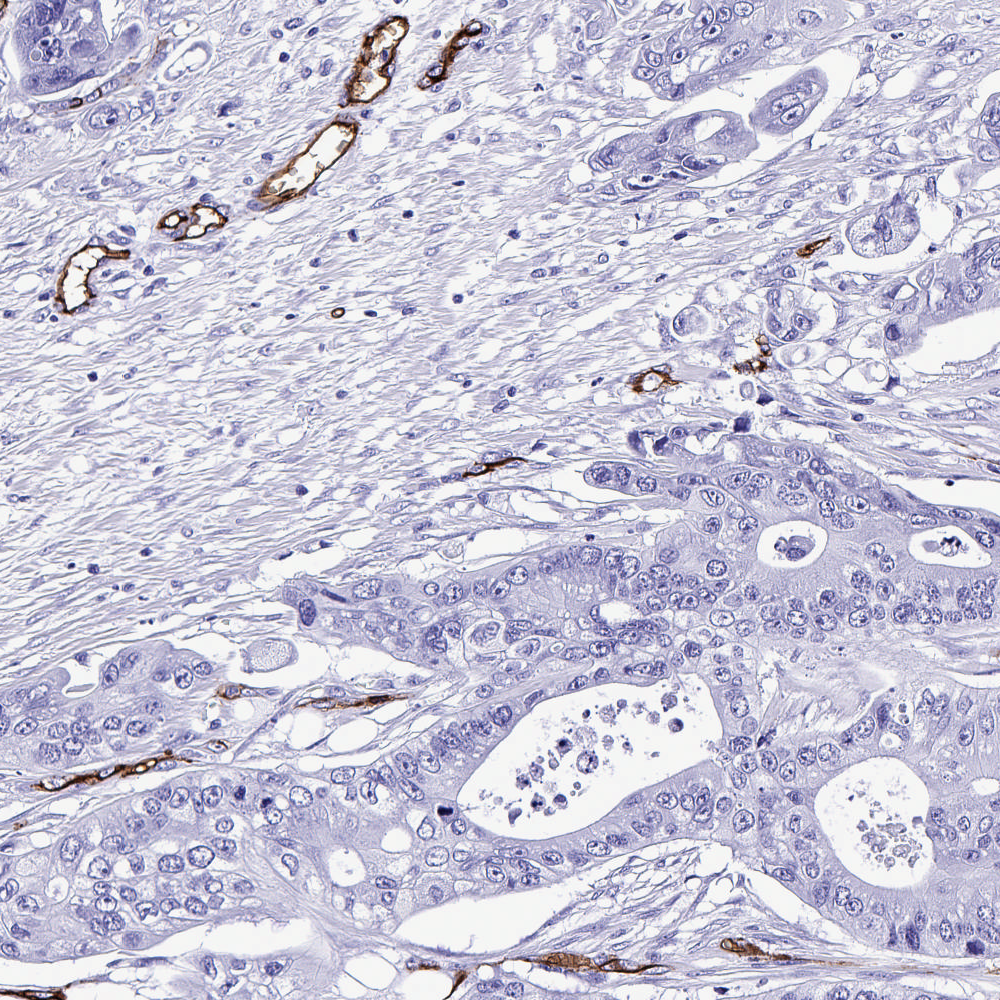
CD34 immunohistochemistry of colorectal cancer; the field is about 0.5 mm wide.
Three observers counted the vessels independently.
The field holds about 18 CD34-positive vessels, or roughly 70 per mm². The observers' counts ran from 15 to 20.